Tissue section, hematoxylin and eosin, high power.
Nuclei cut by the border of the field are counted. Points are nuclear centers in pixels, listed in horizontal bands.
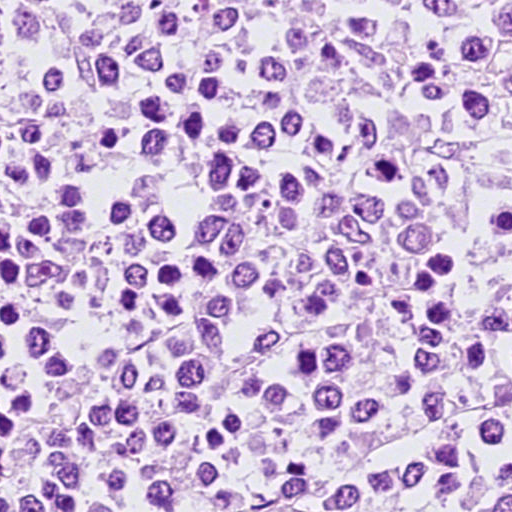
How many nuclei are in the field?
The field holds 160 nuclei.
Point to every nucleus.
(25, 22), (91, 37), (129, 13), (133, 44), (150, 59), (154, 3), (168, 23), (201, 5), (213, 62), (225, 18)
(269, 2), (296, 38), (327, 50), (357, 24), (367, 52), (434, 49), (441, 6), (473, 48), (504, 22), (31, 100)
(52, 79), (56, 109), (83, 66), (106, 69), (152, 108), (175, 82), (193, 124), (208, 87), (271, 69), (271, 100)
(291, 122), (422, 72), (432, 90), (474, 103), (16, 173), (31, 133), (41, 165), (109, 137), (145, 190), (154, 141)
(220, 168), (228, 133), (247, 177), (263, 134), (289, 186), (311, 175), (322, 144), (368, 132), (386, 168), (418, 186)
(439, 174), (443, 148), (3, 240), (25, 247), (40, 226), (69, 245), (70, 195), (73, 218), (119, 211), (135, 242)
(161, 227), (209, 227), (226, 201), (232, 239), (250, 200), (266, 203), (287, 216), (329, 204), (352, 229), (367, 207)
(407, 209), (415, 238), (504, 219), (8, 270), (8, 314), (41, 272), (65, 299), (81, 277), (101, 277), (128, 298)
(135, 275), (168, 273), (171, 306), (204, 266), (218, 305), (245, 275), (273, 286), (304, 262), (315, 303), (329, 289)
(336, 260), (362, 278), (399, 305), (423, 280), (438, 312), (440, 263), (1, 349), (14, 376), (37, 342), (55, 366)
(107, 358), (129, 375), (135, 326), (153, 383), (179, 345), (190, 372), (209, 333), (266, 340), (306, 361), (335, 357)
(403, 382), (425, 359), (429, 335), (475, 353), (496, 320), (4, 425), (21, 403), (32, 447), (58, 438), (84, 434)
(99, 413), (126, 412), (135, 440), (164, 432), (186, 400), (213, 437), (231, 423), (251, 385), (275, 393), (327, 426)
(328, 395), (364, 409), (433, 404), (491, 430), (501, 395), (2, 505), (30, 504), (49, 490), (57, 458), (64, 502)
(69, 474), (98, 507), (116, 478), (118, 448), (147, 471), (158, 492), (207, 472), (223, 496), (231, 454), (268, 466)
(293, 487), (296, 468), (345, 495), (380, 480), (413, 472), (448, 454), (448, 482), (475, 491), (503, 504), (505, 470)